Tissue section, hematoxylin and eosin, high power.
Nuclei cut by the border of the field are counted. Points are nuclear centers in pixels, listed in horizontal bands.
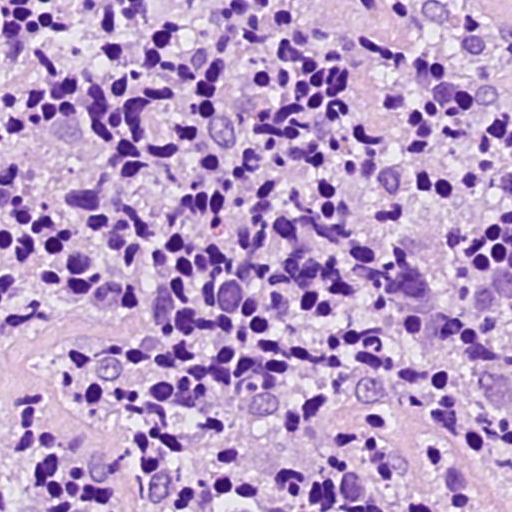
Nuclei:
(5, 10); (10, 27); (15, 49); (18, 1); (20, 12); (31, 26); (44, 18); (44, 61); (58, 25); (88, 4)
(107, 19); (112, 50); (127, 12); (137, 6); (151, 58); (160, 38); (170, 25); (198, 59); (222, 43); (226, 12)
(237, 6); (249, 35); (253, 21); (262, 2); (281, 16); (287, 51); (299, 37); (319, 33); (332, 55); (367, 2)
(368, 44); (385, 52); (396, 57); (399, 7); (434, 11); (470, 23); (473, 43); (509, 47); (8, 98); (13, 125)
(34, 118); (35, 97); (48, 110); (56, 92); (66, 108); (68, 84); (97, 102); (114, 119); (118, 86); (133, 73)
(133, 108); (157, 92); (167, 65); (185, 72); (205, 88); (205, 107); (211, 72); (261, 77); (262, 114); (283, 77)
(285, 111); (298, 123); (300, 89); (308, 65); (314, 99); (316, 78); (331, 74); (331, 113); (337, 84); (392, 100)
(414, 117); (419, 65); (430, 108); (436, 69); (441, 93); (451, 111); (463, 99); (485, 95); (498, 126); (8, 174)
(101, 130); (126, 147); (132, 167); (137, 133); (162, 149); (186, 131); (209, 161); (220, 131); (226, 185); (237, 171)
(248, 158); (265, 188); (267, 129); (269, 143); (277, 158); (290, 132); (294, 152); (311, 146); (315, 158); (325, 189)
(332, 143); (349, 166); (365, 135); (367, 167); (369, 150); (388, 180); (416, 146); (422, 181); (423, 130); (442, 187)
(452, 131); (468, 179); (483, 144); (484, 164); (506, 182); (508, 139); (3, 196); (4, 238); (16, 200); (20, 253)
(22, 216); (26, 241); (40, 223); (52, 245); (64, 234); (82, 199); (95, 221); (116, 241); (121, 225); (129, 253)
(135, 220); (170, 218); (173, 242); (187, 201); (189, 247); (200, 200); (214, 254); (215, 222); (216, 201); (237, 200)
(243, 236); (256, 219); (258, 239); (262, 205); (263, 224); (284, 227); (297, 201); (301, 220); (321, 229); (327, 208)
(339, 230); (342, 207); (362, 253); (390, 213); (453, 238); (474, 245); (492, 232); (498, 252); (506, 217); (507, 236)
(5, 280); (13, 319); (49, 277); (77, 262); (79, 285); (94, 276); (107, 289); (128, 297); (158, 257); (162, 306)
(177, 288); (183, 265); (184, 319); (200, 261); (208, 293); (215, 271); (228, 264); (230, 296); (242, 269); (248, 306)
(258, 268); (275, 299); (277, 278); (290, 265); (307, 300); (309, 268); (323, 308); (328, 267); (339, 287); (366, 271)
(377, 282); (379, 301); (388, 265); (395, 281); (399, 256); (413, 283); (460, 271); (463, 292); (480, 261); (483, 298)
(502, 281); (66, 378); (78, 358); (108, 368); (115, 349); (133, 354); (148, 343); (164, 360); (166, 329); (182, 350)
(183, 383); (197, 371); (205, 324); (219, 372); (224, 323); (224, 354); (241, 335); (242, 366); (257, 323); (265, 377)
(268, 345); (277, 365); (298, 352); (333, 341); (333, 361); (337, 382); (351, 336); (367, 358); (372, 341); (407, 373)
(411, 323); (439, 379); (451, 326); (468, 335); (478, 351); (486, 324); (508, 360); (24, 441); (27, 399); (27, 416)
(47, 439); (76, 442); (93, 393); (118, 392); (132, 395); (133, 407); (140, 440); (154, 431); (156, 410); (161, 389)
(169, 441); (184, 398); (199, 391); (214, 423); (262, 403); (291, 421); (313, 405); (343, 437); (366, 390); (369, 443)
(375, 420); (414, 401); (445, 418); (446, 401); (473, 440); (489, 430); (503, 423); (507, 437); (1, 500); (40, 474)
(50, 463); (54, 488); (58, 507); (70, 488); (76, 472); (87, 492); (96, 467); (101, 495); (113, 466); (149, 464)
(158, 486); (183, 497); (200, 482); (206, 495); (222, 484); (227, 455); (245, 490); (287, 474); (293, 488); (315, 492)
(328, 490); (331, 460); (341, 465); (350, 486); (351, 508); (371, 508); (376, 456); (384, 470); (397, 462); (417, 507)
(433, 454); (454, 479); (458, 499)
The field holds 303 nuclei.